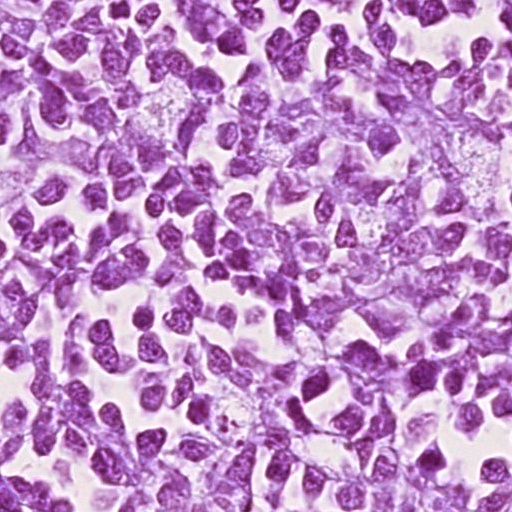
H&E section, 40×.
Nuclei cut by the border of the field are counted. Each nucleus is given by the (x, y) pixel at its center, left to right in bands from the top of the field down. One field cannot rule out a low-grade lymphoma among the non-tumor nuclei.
Tumor nuclei:
(12, 47) (21, 26) (39, 61) (56, 15) (71, 47) (92, 22) (119, 9) (119, 55) (147, 15) (203, 19)
(232, 41) (243, 4) (251, 17) (278, 44) (288, 5) (299, 47) (337, 58) (338, 35) (359, 55) (372, 12)
(383, 40) (408, 7) (432, 12) (461, 6) (480, 49) (506, 14) (507, 46) (4, 125) (10, 82) (52, 103)
(71, 80) (98, 115) (128, 96) (167, 64) (191, 123) (205, 80) (252, 113) (297, 109) (336, 103) (392, 102)
(419, 79) (468, 78) (51, 191) (119, 167) (126, 187) (150, 154) (169, 180) (202, 178) (227, 135) (246, 166)
(282, 131) (289, 191) (307, 153) (372, 190) (382, 140) (2, 248) (21, 221) (34, 240) (58, 228) (95, 195)
(96, 243) (118, 224) (154, 205) (169, 236) (186, 201) (205, 230) (238, 208) (238, 253) (260, 237) (323, 208)
(346, 234) (450, 237) (451, 201) (497, 241) (12, 288) (26, 309) (63, 288) (66, 258) (118, 267) (143, 317)
(184, 311) (216, 271) (226, 317) (246, 282) (273, 286) (290, 269) (298, 304) (461, 314) (481, 269) (481, 305)
(499, 277) (15, 357) (41, 370) (100, 331) (107, 357) (150, 348) (226, 367) (245, 358) (283, 371) (284, 325)
(361, 355) (379, 324) (420, 368) (442, 338) (454, 381) (489, 343) (493, 379) (14, 416) (43, 437) (74, 441)
(77, 392) (111, 417) (150, 442) (152, 397) (181, 389) (198, 411) (275, 436) (298, 415) (315, 384) (349, 419)
(373, 432) (470, 416) (502, 404) (9, 500) (10, 448) (22, 486) (60, 505) (108, 465) (128, 503) (169, 499)
(179, 483) (194, 450) (199, 507) (224, 488) (224, 503) (242, 469) (246, 504) (274, 498) (281, 465) (313, 480)
(351, 496) (382, 471) (383, 499) (408, 503) (431, 459) (455, 495) (494, 471) (495, 500)
Non-tumor nuclei:
(80, 96) (249, 73) (328, 83) (451, 69) (478, 91) (309, 247) (312, 275) (223, 428) (224, 418) (234, 423)
(239, 442) (363, 396)
Diffuse large B-cell lymphoma (DLBCL).
148 of 160 nuclei (92%) belong to lymphoma cells.
The typical tumor nucleus covers about 3.5 times the area of a non-tumor nucleus.